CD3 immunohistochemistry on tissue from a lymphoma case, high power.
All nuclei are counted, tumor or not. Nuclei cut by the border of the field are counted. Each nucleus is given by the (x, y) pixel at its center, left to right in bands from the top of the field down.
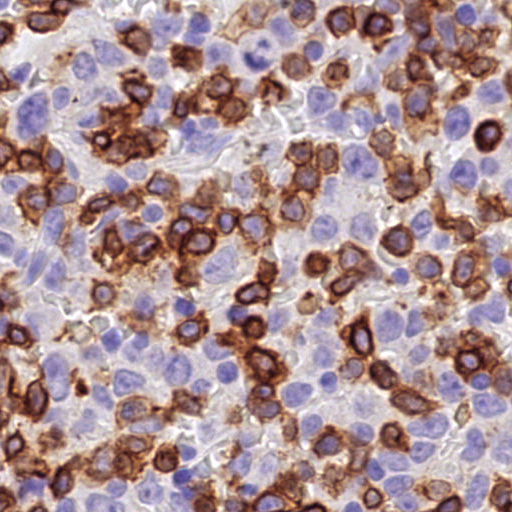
Positive:
(4, 30) (39, 0) (44, 21) (62, 4) (138, 40) (185, 57) (246, 18) (302, 11) (340, 19) (361, 14)
(377, 25) (418, 27) (426, 44) (447, 59) (465, 43) (485, 35) (3, 81) (136, 90) (181, 104) (217, 86)
(232, 108) (270, 91) (294, 65) (335, 73) (397, 80) (414, 67) (419, 99) (478, 66) (4, 151) (29, 160)
(54, 159) (100, 138) (118, 150) (141, 145) (156, 138) (158, 182) (299, 152) (306, 177) (325, 158) (381, 142)
(397, 164) (399, 186) (486, 134) (37, 201) (99, 202) (112, 242) (129, 200) (144, 248) (180, 225) (194, 211)
(198, 241) (225, 221) (255, 226) (291, 208) (397, 240) (466, 231) (491, 214) (7, 295) (103, 293) (187, 277)
(237, 313) (251, 292) (265, 270) (308, 303) (316, 262) (344, 282) (351, 257) (427, 265) (461, 269) (477, 287)
(509, 286) (5, 377) (17, 334) (188, 329) (253, 327) (261, 362) (351, 368) (360, 337) (382, 374) (467, 360)
(503, 380) (12, 445) (36, 399) (133, 410) (135, 444) (186, 402) (262, 390) (267, 409) (288, 426) (327, 443)
(390, 434) (410, 401) (5, 499) (38, 508) (61, 482) (102, 462) (122, 463) (166, 459) (203, 505) (231, 505)
(269, 503) (302, 469) (313, 508) (357, 458) (372, 498) (438, 489) (449, 505) (501, 496)
50% of the counted nuclei are positive (108 positive).